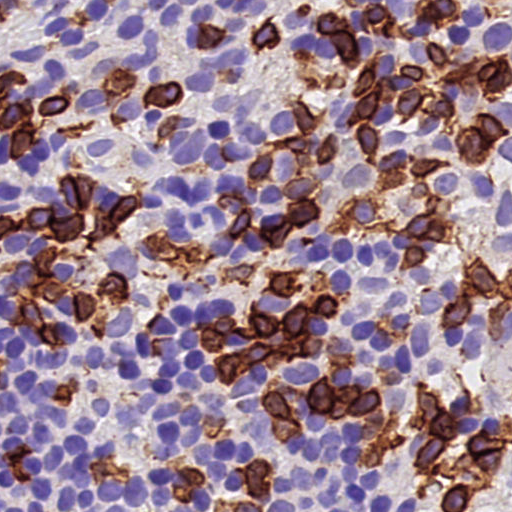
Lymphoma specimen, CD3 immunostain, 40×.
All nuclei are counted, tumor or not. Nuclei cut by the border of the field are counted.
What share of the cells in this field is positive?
About 27%, of roughly 320 counted.